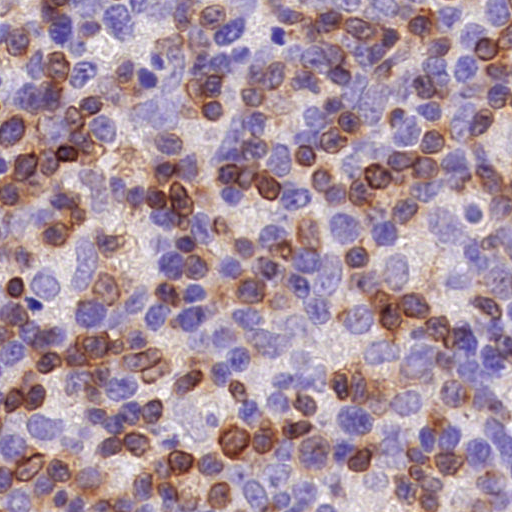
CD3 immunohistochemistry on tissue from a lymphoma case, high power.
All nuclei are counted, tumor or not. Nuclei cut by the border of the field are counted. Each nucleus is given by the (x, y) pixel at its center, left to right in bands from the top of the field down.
Positive:
(18, 41) (54, 2) (89, 28) (183, 14) (212, 16) (288, 15) (327, 22) (357, 27) (383, 44) (419, 25)
(438, 46) (486, 48) (49, 94) (56, 65) (74, 119) (91, 105) (124, 71) (211, 85) (212, 110) (251, 96)
(274, 74) (304, 81) (332, 104) (349, 122) (396, 116) (424, 86) (481, 121) (497, 71) (498, 94) (11, 129)
(24, 165) (47, 162) (66, 152) (82, 142) (165, 168) (235, 174) (265, 184) (305, 155) (322, 180) (332, 140)
(377, 176) (402, 159) (425, 168) (432, 141) (458, 178) (488, 177) (9, 194) (55, 234) (62, 202) (78, 217)
(107, 242) (156, 197) (180, 199) (185, 243) (244, 247) (282, 250) (308, 234) (335, 194) (360, 192) (500, 207)
(15, 286) (106, 287) (167, 294) (195, 267) (251, 290) (355, 257) (391, 317) (415, 305) (487, 306) (48, 361)
(74, 356) (95, 346) (100, 375) (140, 359) (155, 371) (186, 382) (437, 327) (13, 400) (34, 397) (93, 395)
(108, 447) (135, 442) (153, 409) (234, 440) (237, 390) (264, 440) (297, 428) (305, 405) (339, 385) (359, 387)
(4, 477) (29, 467) (58, 470) (61, 498) (86, 478) (101, 505) (124, 503) (143, 485) (167, 492) (179, 461)
(218, 495) (360, 460) (404, 489) (416, 455) (416, 472) (428, 502) (431, 484) (449, 463)
48% of the counted nuclei are positive (108 positive).